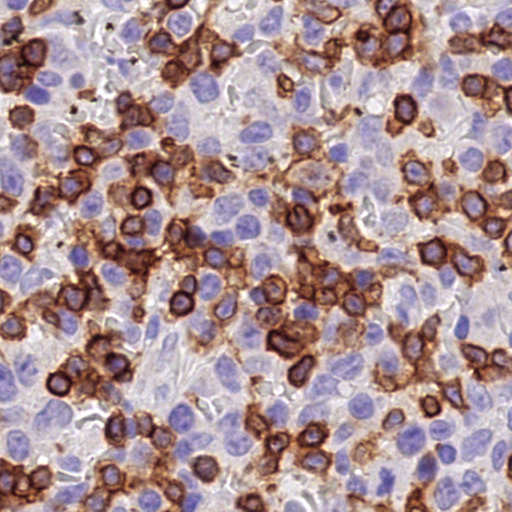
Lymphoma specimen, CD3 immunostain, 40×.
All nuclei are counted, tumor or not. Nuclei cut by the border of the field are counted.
CD3-positive cells: about 49% of roughly 220 counted